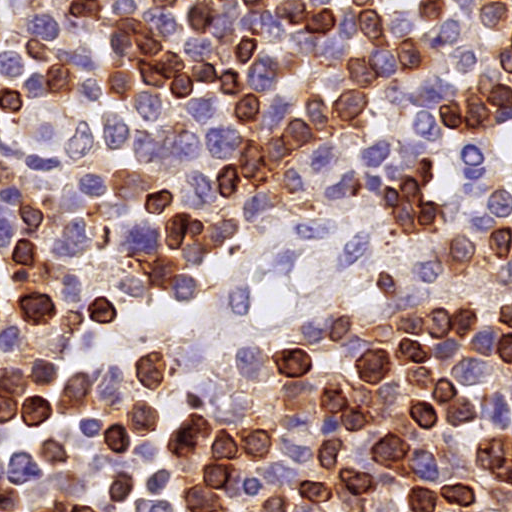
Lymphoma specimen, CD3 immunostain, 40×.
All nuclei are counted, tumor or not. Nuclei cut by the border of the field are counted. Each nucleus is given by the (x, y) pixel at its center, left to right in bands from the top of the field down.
Positive:
(36, 48) (84, 8) (120, 43) (129, 25) (149, 45) (198, 15) (246, 49) (254, 4) (292, 10) (319, 19)
(360, 1) (370, 23) (409, 54) (430, 9) (492, 12) (506, 59) (9, 98) (59, 78) (120, 82) (149, 74)
(169, 64) (180, 84) (204, 72) (229, 81) (247, 107) (317, 111) (350, 103) (358, 71) (451, 114) (474, 109)
(498, 95) (503, 114) (5, 172) (133, 188) (226, 180) (250, 159) (275, 148) (299, 132) (408, 185) (424, 169)
(23, 252) (30, 215) (157, 200) (176, 229) (194, 252) (195, 226) (220, 232) (390, 195) (405, 215) (427, 213)
(462, 248) (501, 241) (20, 275) (36, 305) (101, 310) (161, 269) (183, 285) (386, 281) (506, 313) (12, 381)
(43, 371) (150, 369) (292, 361) (340, 327) (372, 365) (382, 333) (411, 324) (411, 351) (418, 375) (437, 322)
(464, 322) (504, 348) (6, 408) (35, 410) (73, 390) (116, 438) (142, 419) (180, 441) (197, 424) (223, 446)
(256, 443) (296, 389) (334, 401) (353, 418) (391, 447) (424, 414) (443, 389) (460, 409) (8, 500) (53, 450)
(82, 508) (120, 486) (199, 497) (215, 475) (274, 504) (315, 491) (329, 452) (355, 480) (422, 499) (457, 493)
(488, 451) (502, 469)
56% of the counted nuclei are positive (102 positive).